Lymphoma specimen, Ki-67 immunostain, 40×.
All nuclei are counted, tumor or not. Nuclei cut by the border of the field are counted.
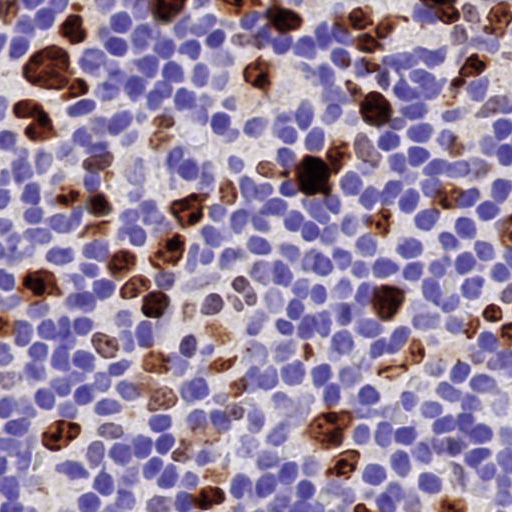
About 23% of the roughly 370 nuclei counted are positive.